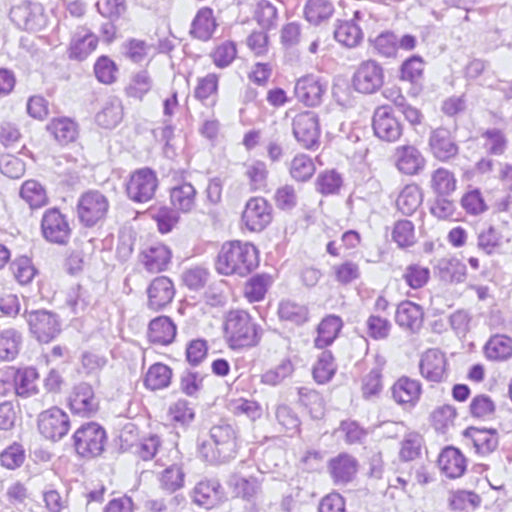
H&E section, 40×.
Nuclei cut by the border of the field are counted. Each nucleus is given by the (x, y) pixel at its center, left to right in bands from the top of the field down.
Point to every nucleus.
(50, 35) (58, 10) (77, 8) (82, 42) (107, 32) (109, 8) (136, 50) (164, 46) (203, 24) (224, 54)
(258, 42) (266, 16) (289, 7) (290, 34) (316, 10) (347, 32) (385, 42) (407, 42) (6, 80) (37, 106)
(104, 68) (109, 112) (137, 83) (170, 103) (205, 86) (208, 127) (260, 73) (276, 95) (309, 89) (327, 64)
(341, 91) (367, 76) (386, 123) (401, 104) (411, 67) (453, 104) (8, 132) (10, 165) (24, 151) (63, 129)
(140, 184) (213, 189) (251, 138) (258, 175) (274, 150) (301, 167) (305, 129) (328, 181) (409, 160) (441, 143)
(442, 182) (483, 165) (494, 140) (505, 172) (33, 192) (54, 224) (90, 207) (106, 242) (125, 243) (165, 219)
(181, 196) (256, 214) (285, 198) (332, 248) (350, 239) (403, 232) (410, 198) (442, 207) (457, 235) (474, 201)
(489, 239) (503, 202) (3, 256) (9, 304) (23, 269) (74, 263) (77, 298) (155, 257) (161, 293) (195, 279)
(215, 294) (236, 258) (257, 286) (261, 309) (292, 310) (311, 275) (346, 272) (364, 290) (380, 304) (408, 314)
(415, 274) (450, 269) (473, 262) (481, 290) (6, 380) (9, 344) (26, 381) (44, 324) (53, 381) (93, 360)
(157, 376) (159, 330) (191, 380) (195, 350) (219, 366) (240, 329) (278, 372) (324, 367) (328, 329) (372, 382)
(377, 326) (432, 364) (459, 322) (476, 372) (498, 347) (6, 414) (53, 422) (80, 399) (89, 439) (128, 436)
(148, 447) (181, 413) (218, 444) (251, 408) (285, 417) (313, 401) (351, 430) (405, 391) (410, 446) (442, 418)
(460, 392) (481, 438) (482, 405) (510, 388) (12, 456) (17, 489) (52, 500) (93, 494) (120, 505) (172, 477)
(208, 493) (243, 486) (332, 503) (343, 467) (423, 474) (451, 460) (463, 499) (479, 467) (507, 450)
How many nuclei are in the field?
The field holds 149 nuclei.